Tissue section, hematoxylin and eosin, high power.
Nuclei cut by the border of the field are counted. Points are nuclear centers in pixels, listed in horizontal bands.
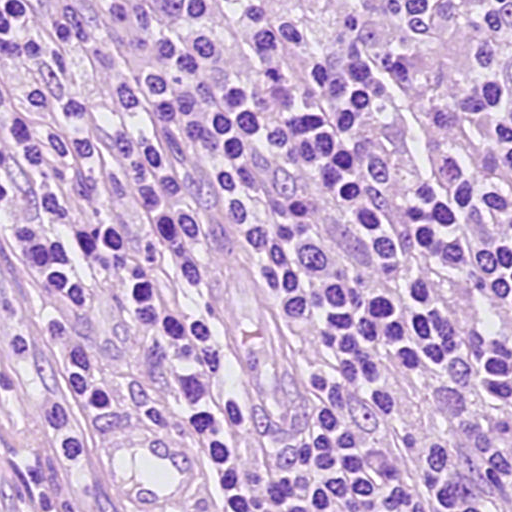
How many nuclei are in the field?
The field holds 215 nuclei.
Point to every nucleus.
(3, 24), (9, 46), (14, 7), (30, 46), (58, 59), (63, 31), (74, 22), (117, 10), (141, 15), (142, 43)
(165, 46), (172, 5), (186, 62), (196, 7), (203, 46), (255, 13), (264, 39), (289, 32), (350, 21), (394, 6)
(415, 6), (417, 25), (484, 53), (492, 19), (506, 14), (36, 97), (51, 80), (73, 108), (126, 95), (155, 83)
(164, 110), (186, 101), (204, 91), (221, 123), (235, 96), (247, 121), (273, 73), (282, 96), (308, 122), (319, 73)
(335, 87), (344, 120), (359, 69), (359, 98), (374, 86), (399, 70), (446, 118), (472, 104), (491, 92), (16, 175)
(19, 130), (32, 153), (57, 144), (82, 147), (84, 183), (116, 184), (123, 143), (137, 170), (152, 155), (169, 185)
(172, 145), (194, 129), (199, 186), (208, 139), (225, 180), (233, 147), (245, 176), (259, 159), (277, 136), (284, 182)
(306, 151), (324, 143), (329, 174), (342, 158), (349, 190), (377, 169), (449, 169), (504, 131), (509, 154), (1, 192)
(24, 233), (38, 253), (49, 202), (58, 252), (86, 242), (112, 238), (148, 194), (149, 251), (166, 227), (179, 250)
(187, 225), (218, 239), (237, 210), (257, 235), (277, 254), (284, 232), (297, 207), (347, 241), (367, 218), (375, 196)
(384, 247), (405, 241), (414, 212), (424, 235), (425, 192), (441, 213), (452, 253), (463, 193), (473, 213), (494, 200)
(57, 279), (75, 293), (117, 260), (138, 271), (142, 291), (146, 313), (190, 271), (270, 276), (289, 281), (295, 305)
(311, 257), (334, 295), (353, 296), (380, 307), (419, 290), (434, 316), (485, 260), (500, 287), (504, 256), (5, 381)
(18, 344), (44, 369), (55, 327), (77, 382), (79, 357), (81, 325), (110, 349), (120, 331), (155, 353), (172, 326)
(199, 330), (210, 357), (251, 359), (317, 382), (328, 337), (339, 320), (347, 369), (348, 343), (366, 327), (368, 369)
(394, 329), (408, 356), (421, 325), (434, 352), (445, 329), (448, 344), (458, 370), (496, 366), (500, 349), (56, 415)
(71, 447), (99, 398), (106, 421), (137, 393), (153, 414), (191, 387), (201, 421), (233, 411), (259, 419), (320, 441)
(326, 419), (335, 396), (344, 440), (361, 414), (382, 400), (409, 440), (449, 400), (481, 441), (500, 387), (501, 426)
(20, 477), (33, 474), (44, 500), (51, 466), (53, 484), (66, 506), (102, 500), (146, 496), (158, 448), (180, 461)
(218, 450), (228, 479), (237, 503), (252, 477), (255, 502), (280, 490), (286, 456), (297, 509), (300, 482), (304, 453)
(319, 498), (323, 460), (336, 485), (352, 462), (362, 487), (375, 459), (390, 472), (393, 498), (417, 507), (430, 480)
(436, 457), (446, 494), (470, 509), (493, 476), (499, 461)